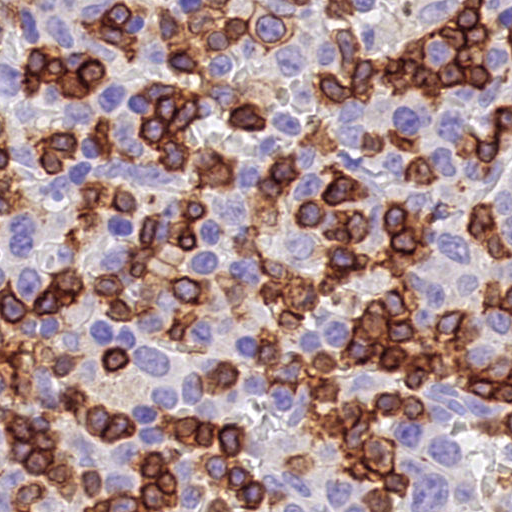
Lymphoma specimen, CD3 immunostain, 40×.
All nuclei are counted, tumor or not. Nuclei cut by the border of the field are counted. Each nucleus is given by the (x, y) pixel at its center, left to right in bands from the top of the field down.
51% of the counted nuclei are positive (118 of 231).
Positive:
(34, 61); (75, 59); (110, 33); (118, 13); (166, 27); (182, 61); (201, 21); (214, 3); (217, 40); (235, 27)
(270, 28); (346, 44); (453, 36); (465, 57); (467, 17); (471, 3); (476, 35); (55, 65); (71, 84); (91, 70)
(159, 90); (166, 108); (183, 117); (246, 118); (334, 89); (361, 76); (391, 66); (409, 64); (421, 74); (451, 75)
(478, 76); (505, 117); (2, 158); (51, 162); (62, 141); (153, 130); (172, 154); (205, 157); (216, 175); (269, 188)
(283, 171); (338, 189); (371, 143); (419, 171); (467, 147); (488, 150); (3, 205); (89, 197); (124, 201); (142, 254)
(148, 231); (186, 241); (194, 209); (308, 213); (357, 226); (394, 216); (404, 240); (479, 220); (494, 246); (12, 308)
(47, 302); (69, 280); (108, 284); (119, 311); (137, 270); (186, 289); (271, 291); (274, 268); (301, 295); (343, 257)
(373, 319); (392, 303); (491, 294); (509, 296); (1, 382); (65, 364); (115, 359); (181, 325); (226, 375); (267, 352)
(287, 371); (289, 320); (323, 362); (360, 346); (393, 356); (401, 331); (414, 377); (449, 322); (19, 427); (39, 422)
(43, 442); (71, 399); (96, 419); (118, 428); (185, 426); (205, 434); (229, 439); (354, 434); (388, 402); (413, 407)
(482, 388); (504, 392); (509, 422); (19, 450); (28, 492); (36, 462); (58, 473); (92, 482); (123, 504); (151, 465)
(151, 495); (166, 482); (216, 466); (236, 475); (251, 492); (377, 499); (378, 454); (394, 483)
Negative:
(28, 26); (59, 30); (93, 10); (100, 50); (135, 24); (156, 56); (190, 4); (248, 48); (280, 6); (289, 59)
(325, 53); (363, 4); (367, 38); (437, 52); (439, 10); (492, 3); (496, 57); (506, 16); (9, 79); (76, 114)
(111, 97); (137, 103); (204, 108); (219, 65); (222, 94); (287, 123); (302, 101); (349, 111); (405, 120); (451, 124)
(464, 93); (489, 91); (22, 154); (58, 186); (78, 172); (88, 148); (110, 168); (130, 146); (143, 173); (249, 177)
(267, 144); (305, 156); (307, 186); (348, 135); (348, 160); (394, 164); (443, 160); (471, 169); (493, 173); (20, 244)
(22, 224); (65, 254); (120, 226); (162, 230); (210, 231); (232, 213); (299, 244); (415, 201); (440, 210); (454, 247)
(503, 201); (506, 230); (1, 275); (28, 283); (114, 259); (167, 303); (204, 262); (245, 270); (416, 282); (422, 316)
(434, 294); (467, 284); (28, 327); (42, 380); (47, 328); (70, 341); (101, 331); (125, 339); (149, 323); (151, 360)
(202, 332); (247, 345); (310, 341); (335, 333); (358, 383); (480, 355); (498, 322); (144, 414); (151, 434); (166, 395)
(190, 388); (255, 384); (281, 397); (297, 415); (408, 433); (439, 413); (443, 388); (456, 407); (482, 407); (16, 476)
(119, 482); (127, 451); (189, 497); (270, 482); (292, 508); (296, 482); (336, 491); (354, 509); (411, 466); (429, 493)
(444, 449); (465, 492); (508, 452)